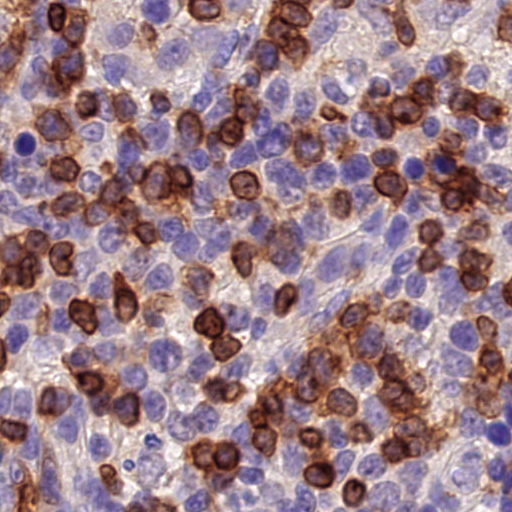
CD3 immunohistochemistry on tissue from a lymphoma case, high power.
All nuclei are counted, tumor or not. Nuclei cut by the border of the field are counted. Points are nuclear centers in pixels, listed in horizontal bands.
Positive:
(8, 56) (56, 16) (74, 31) (203, 9) (266, 53) (279, 30) (295, 13) (298, 51) (341, 4) (403, 27)
(455, 62) (505, 26) (53, 125) (69, 67) (85, 104) (124, 106) (160, 101) (243, 106) (251, 78) (327, 112)
(378, 87) (383, 124) (406, 110) (423, 90) (460, 99) (488, 107) (64, 168) (114, 189) (136, 173) (157, 181)
(180, 176) (189, 128) (231, 131) (245, 185) (307, 148) (384, 157) (389, 183) (450, 141) (11, 250) (36, 242)
(66, 203) (96, 212) (126, 211) (145, 232) (340, 203) (430, 232) (452, 198) (474, 232) (3, 303) (26, 272)
(61, 258) (83, 315) (123, 299) (197, 279) (242, 258) (284, 298) (354, 314) (397, 311) (429, 260) (474, 260)
(474, 280) (507, 292) (2, 355) (80, 356) (90, 380) (208, 322) (224, 347) (323, 363) (390, 365) (486, 326)
(491, 360) (13, 430) (54, 400) (99, 403) (126, 407) (256, 415) (265, 440) (271, 402) (307, 385) (311, 437)
(341, 402) (360, 433) (391, 390) (410, 426) (487, 403) (110, 477) (202, 453) (226, 454) (318, 474) (353, 492)
42% of the counted nuclei are positive (90 positive).